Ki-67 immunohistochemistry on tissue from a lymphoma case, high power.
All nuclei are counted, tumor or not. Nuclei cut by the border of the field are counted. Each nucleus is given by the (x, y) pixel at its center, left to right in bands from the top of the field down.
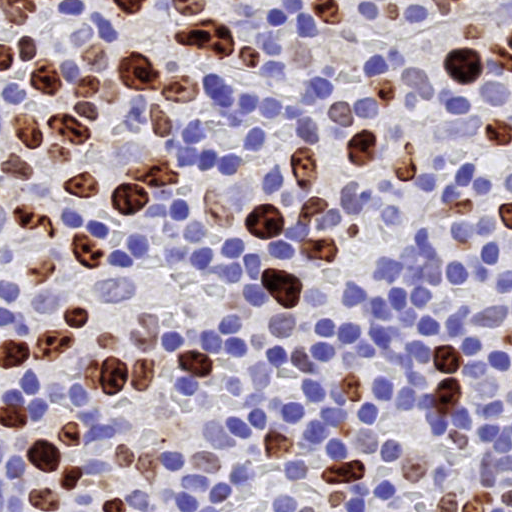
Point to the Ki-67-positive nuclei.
(5, 56) (12, 11) (26, 48) (28, 5) (95, 57) (128, 4) (187, 5) (207, 37) (248, 56) (300, 55)
(326, 10) (391, 11) (442, 6) (471, 32) (501, 56) (508, 40) (45, 76) (85, 109) (87, 86) (111, 90)
(138, 71) (159, 121) (179, 88) (340, 114) (384, 92) (418, 82) (461, 65) (15, 166) (26, 129) (58, 153)
(68, 128) (82, 185) (152, 171) (303, 166) (360, 146) (406, 164) (498, 132) (32, 218) (84, 250) (128, 198)
(215, 208) (263, 221) (310, 208) (318, 249) (352, 229) (460, 207) (505, 214) (40, 269) (76, 316) (281, 286)
(14, 352) (51, 343) (92, 374) (104, 339) (112, 376) (142, 373) (145, 332) (194, 362) (299, 360) (445, 358)
(507, 337) (12, 416) (69, 434) (276, 445) (344, 429) (351, 385) (446, 394) (457, 438) (43, 454) (43, 499)
(70, 476) (113, 505) (123, 455) (147, 464) (204, 461) (218, 492) (336, 499) (343, 472) (414, 466) (448, 503)
(472, 506) (482, 497) (506, 497)
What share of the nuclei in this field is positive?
34% (83 positive).